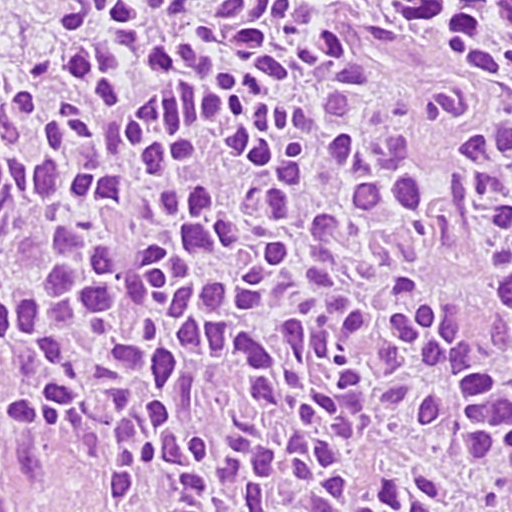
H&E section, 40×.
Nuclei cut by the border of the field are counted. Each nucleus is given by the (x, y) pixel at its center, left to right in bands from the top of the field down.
Nuclei:
(71, 20) (99, 3) (104, 59) (119, 11) (125, 37) (154, 2) (159, 58) (175, 6) (186, 51) (204, 33)
(229, 7) (243, 54) (248, 36) (257, 9) (278, 7) (288, 29) (301, 13) (305, 55) (331, 43) (348, 35)
(380, 33) (419, 9) (456, 44) (462, 23) (481, 60) (506, 8) (508, 55) (2, 116) (23, 101) (39, 68)
(67, 109) (78, 65) (78, 127) (105, 91) (147, 110) (169, 113) (187, 101) (203, 66) (209, 104) (224, 80)
(234, 104) (250, 83) (260, 117) (269, 66) (279, 117) (293, 64) (300, 119) (322, 68) (335, 104) (350, 74)
(375, 117) (399, 108) (431, 110) (444, 101) (458, 109) (10, 133) (17, 173) (44, 177) (52, 134) (80, 183)
(91, 160) (107, 187) (112, 137) (132, 131) (152, 157) (180, 148) (237, 140) (258, 153) (287, 172) (292, 149)
(339, 147) (359, 164) (376, 148) (387, 162) (396, 146) (406, 191) (472, 146) (486, 182) (502, 138) (2, 224)
(4, 194) (17, 222) (26, 249) (52, 210) (65, 240) (83, 225) (145, 209) (151, 254) (168, 201) (194, 237)
(197, 200) (223, 232) (250, 192) (258, 230) (274, 252) (276, 202) (321, 254) (323, 226) (352, 228) (365, 195)
(406, 252) (418, 227) (442, 229) (457, 192) (502, 215) (25, 314) (58, 279) (61, 310) (94, 297) (100, 260)
(134, 287) (154, 277) (158, 296) (177, 267) (179, 301) (212, 295) (243, 256) (246, 298) (253, 275) (282, 287)
(305, 305) (317, 276) (336, 304) (365, 270) (383, 257) (402, 285) (423, 315) (501, 256) (505, 290) (2, 320)
(25, 361) (49, 348) (68, 369) (97, 325) (102, 372) (127, 354) (148, 329) (161, 365) (188, 332) (214, 335)
(251, 350) (290, 377) (293, 336) (318, 342) (321, 320) (339, 359) (347, 378) (351, 322) (389, 357) (402, 327)
(431, 353) (447, 323) (459, 357) (474, 383) (499, 333) (20, 410) (48, 414) (57, 392) (72, 417) (89, 442)
(118, 396) (123, 430) (139, 423) (156, 412) (183, 395) (196, 447) (237, 443) (246, 428) (261, 389) (296, 443)
(305, 413) (323, 401) (342, 427) (350, 400) (363, 421) (394, 394) (427, 410) (476, 412) (479, 443) (501, 412)
(508, 438) (28, 458) (119, 483) (125, 457) (146, 452) (169, 448) (186, 498) (191, 481) (219, 504) (228, 469)
(252, 496) (261, 461) (300, 469) (319, 504) (323, 453) (333, 485) (388, 493) (416, 506) (425, 486) (489, 498)
The field holds 200 nuclei.